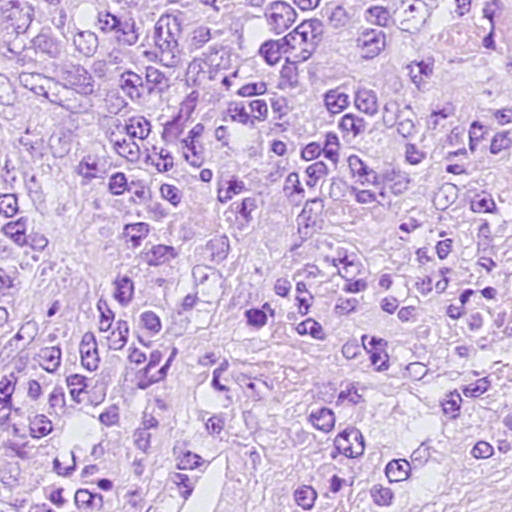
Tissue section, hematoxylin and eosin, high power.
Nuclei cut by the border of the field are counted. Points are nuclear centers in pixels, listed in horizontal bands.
Nuclei:
(21, 16); (46, 44); (86, 42); (108, 21); (127, 30); (167, 38); (200, 37); (219, 57); (269, 51); (279, 16)
(302, 41); (306, 4); (338, 15); (371, 42); (376, 14); (411, 15); (462, 6); (489, 29); (56, 92); (78, 77)
(98, 67); (130, 84); (138, 126); (155, 80); (180, 117); (196, 71); (229, 78); (246, 111); (252, 89); (278, 105)
(287, 76); (343, 112); (365, 100); (390, 112); (405, 127); (420, 72); (439, 114); (503, 115); (32, 185); (62, 137)
(94, 165); (116, 182); (127, 148); (139, 191); (158, 158); (193, 146); (205, 174); (222, 134); (229, 189); (278, 147)
(293, 189); (310, 150); (315, 173); (330, 146); (360, 170); (395, 181); (414, 153); (455, 169); (476, 133); (499, 141)
(8, 203); (15, 230); (37, 240); (135, 233); (160, 254); (170, 193); (218, 247); (247, 207); (309, 216); (365, 196)
(410, 224); (423, 255); (444, 196); (444, 247); (482, 202); (484, 239); (3, 315); (4, 279); (53, 307); (103, 314)
(122, 290); (207, 283); (255, 318); (282, 286); (302, 298); (310, 269); (345, 304); (346, 263); (355, 286); (385, 280)
(389, 303); (405, 312); (423, 285); (442, 285); (454, 311); (466, 294); (486, 263); (488, 291); (18, 342); (48, 358)
(88, 351); (117, 335); (134, 354); (149, 321); (152, 360); (159, 371); (310, 329); (350, 348); (375, 350); (416, 369)
(474, 321); (6, 385); (32, 387); (40, 426); (57, 396); (76, 385); (109, 414); (141, 439); (149, 421); (214, 423)
(322, 418); (349, 441); (350, 393); (451, 403); (476, 387); (503, 445); (57, 496); (66, 465); (87, 499); (88, 471)
(97, 451); (105, 484); (182, 484); (189, 461); (305, 496); (335, 483); (381, 494); (397, 470); (421, 452); (482, 449)
The field holds 140 nuclei.